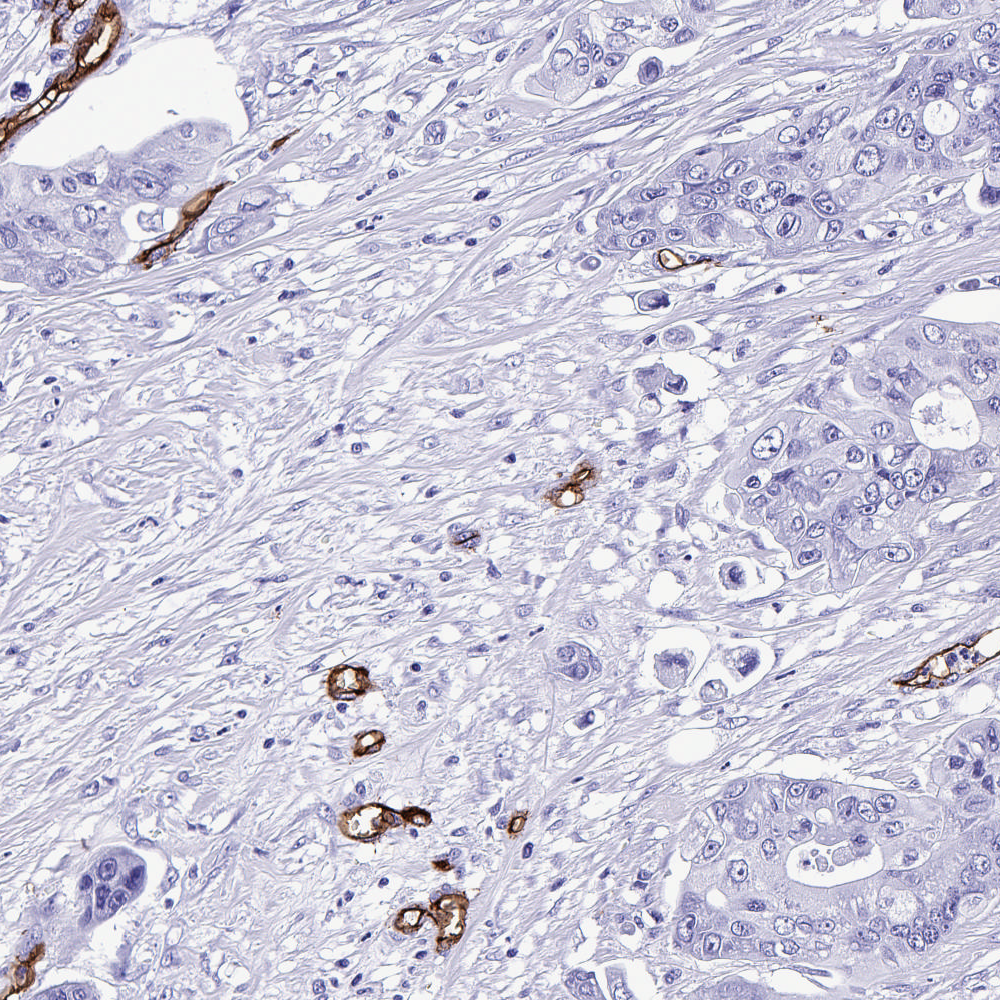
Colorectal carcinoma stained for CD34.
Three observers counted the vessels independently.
Vessel count, median: 14
Range across observers: 14 to 19
Microvessel density: about 60 per mm²